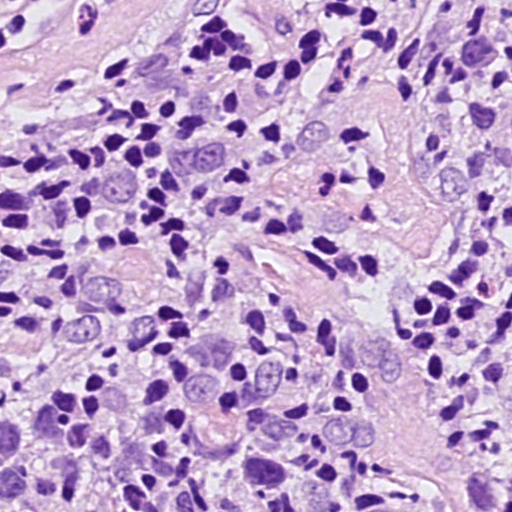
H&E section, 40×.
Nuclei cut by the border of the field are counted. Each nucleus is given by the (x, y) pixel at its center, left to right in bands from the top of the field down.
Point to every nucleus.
(1, 39); (15, 24); (86, 19); (200, 54); (204, 7); (213, 24); (214, 45); (232, 38); (239, 62); (282, 25)
(309, 39); (309, 54); (340, 8); (344, 62); (367, 16); (373, 37); (389, 40); (408, 54); (434, 40); (445, 6)
(475, 20); (476, 50); (508, 51); (14, 88); (64, 85); (104, 106); (115, 69); (119, 83); (121, 115); (138, 109)
(153, 64); (167, 109); (186, 69); (190, 122); (200, 102); (229, 102); (237, 126); (261, 90); (265, 70); (279, 87)
(291, 69); (337, 86); (404, 87); (431, 70); (443, 96); (447, 65); (458, 75); (481, 115); (498, 78); (8, 161)
(30, 128); (34, 162); (36, 189); (54, 189); (56, 161); (80, 158); (90, 185); (99, 156); (115, 142); (119, 187)
(134, 155); (146, 132); (150, 172); (151, 149); (167, 181); (181, 161); (182, 133); (199, 191); (208, 157); (234, 175)
(266, 158); (271, 132); (286, 149); (312, 135); (326, 182); (345, 176); (352, 134); (375, 177); (432, 140); (439, 156)
(452, 184); (474, 164); (504, 156); (12, 200); (12, 252); (15, 220); (45, 251); (49, 243); (59, 212); (81, 204)
(104, 242); (127, 236); (130, 217); (143, 204); (152, 215); (156, 195); (171, 224); (177, 244); (212, 205); (231, 204)
(244, 250); (252, 214); (274, 226); (295, 222); (325, 245); (367, 213); (478, 246); (485, 201); (489, 222); (507, 215)
(3, 310); (7, 297); (43, 301); (57, 271); (68, 286); (85, 307); (101, 289); (115, 308); (166, 311); (171, 269)
(194, 285); (203, 314); (221, 263); (221, 288); (273, 298); (288, 313); (320, 264); (345, 264); (368, 263); (422, 306)
(440, 289); (441, 316); (457, 277); (464, 311); (467, 266); (482, 288); (508, 302); (4, 367); (25, 322); (40, 367)
(56, 323); (81, 327); (93, 382); (108, 352); (112, 368); (141, 332); (161, 347); (177, 328); (177, 370); (198, 354)
(222, 351); (237, 371); (256, 320); (257, 345); (267, 378); (283, 336); (290, 371); (296, 325); (323, 331); (330, 346)
(339, 379); (347, 354); (359, 381); (389, 367); (403, 332); (420, 323); (421, 340); (434, 365); (453, 332); (462, 378)
(470, 343); (482, 355); (493, 370); (502, 321); (1, 396); (8, 439); (16, 386); (48, 423); (62, 419); (63, 399)
(78, 434); (89, 404); (100, 446); (112, 399); (154, 421); (155, 390); (174, 417); (185, 438); (201, 387); (227, 399)
(247, 396); (256, 415); (279, 429); (297, 410); (301, 437); (315, 441); (341, 403); (347, 433); (448, 411); (454, 438)
(472, 395); (480, 434); (491, 423); (494, 446); (12, 481); (46, 486); (69, 486); (134, 495); (148, 482); (149, 507)
(160, 448); (161, 467); (180, 471); (185, 502); (195, 493); (225, 503); (230, 449); (263, 472); (273, 505); (285, 502)
(300, 458); (310, 463); (326, 472); (333, 506); (349, 456); (361, 467); (368, 500); (379, 469); (397, 494); (414, 496)
(480, 490); (508, 506)
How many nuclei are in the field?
The field holds 232 nuclei.